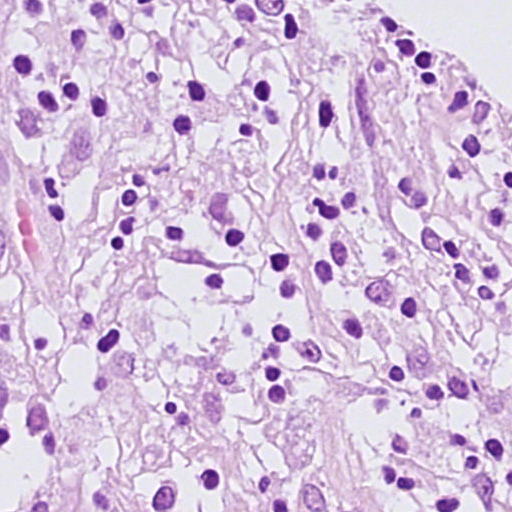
H&E section, 40×.
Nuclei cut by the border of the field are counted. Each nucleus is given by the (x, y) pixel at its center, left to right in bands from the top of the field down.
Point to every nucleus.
(21, 63), (33, 6), (77, 38), (98, 10), (117, 30), (143, 1), (164, 46), (239, 41), (244, 12), (269, 6)
(289, 26), (388, 23), (404, 45), (422, 59), (26, 122), (47, 99), (71, 90), (98, 106), (151, 76), (182, 124)
(195, 90), (262, 90), (272, 115), (324, 113), (363, 110), (379, 65), (428, 77), (457, 101), (480, 110), (50, 187)
(68, 165), (81, 144), (137, 179), (246, 130), (318, 170), (333, 172), (405, 186), (454, 172), (471, 145), (508, 178)
(1, 244), (22, 207), (25, 227), (29, 245), (56, 211), (118, 242), (126, 224), (129, 196), (174, 232), (218, 205)
(233, 237), (313, 230), (325, 208), (337, 252), (347, 199), (419, 199), (430, 239), (451, 249), (495, 216), (87, 317)
(189, 256), (214, 280), (279, 261), (287, 287), (323, 271), (379, 291), (408, 307), (460, 271), (485, 292), (491, 270)
(500, 306), (4, 331), (39, 343), (100, 383), (108, 340), (124, 359), (208, 361), (226, 377), (272, 372), (273, 350)
(280, 332), (308, 349), (353, 327), (396, 373), (418, 359), (2, 395), (2, 435), (37, 418), (48, 442), (170, 407)
(182, 419), (211, 407), (276, 392), (399, 443), (416, 412), (433, 392), (457, 387), (459, 438), (494, 446), (39, 506)
(99, 499), (163, 498), (209, 477), (264, 483), (279, 505), (313, 498), (388, 473), (405, 482), (447, 504), (471, 462)
(483, 488), (509, 477)
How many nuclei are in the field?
The field holds 112 nuclei.